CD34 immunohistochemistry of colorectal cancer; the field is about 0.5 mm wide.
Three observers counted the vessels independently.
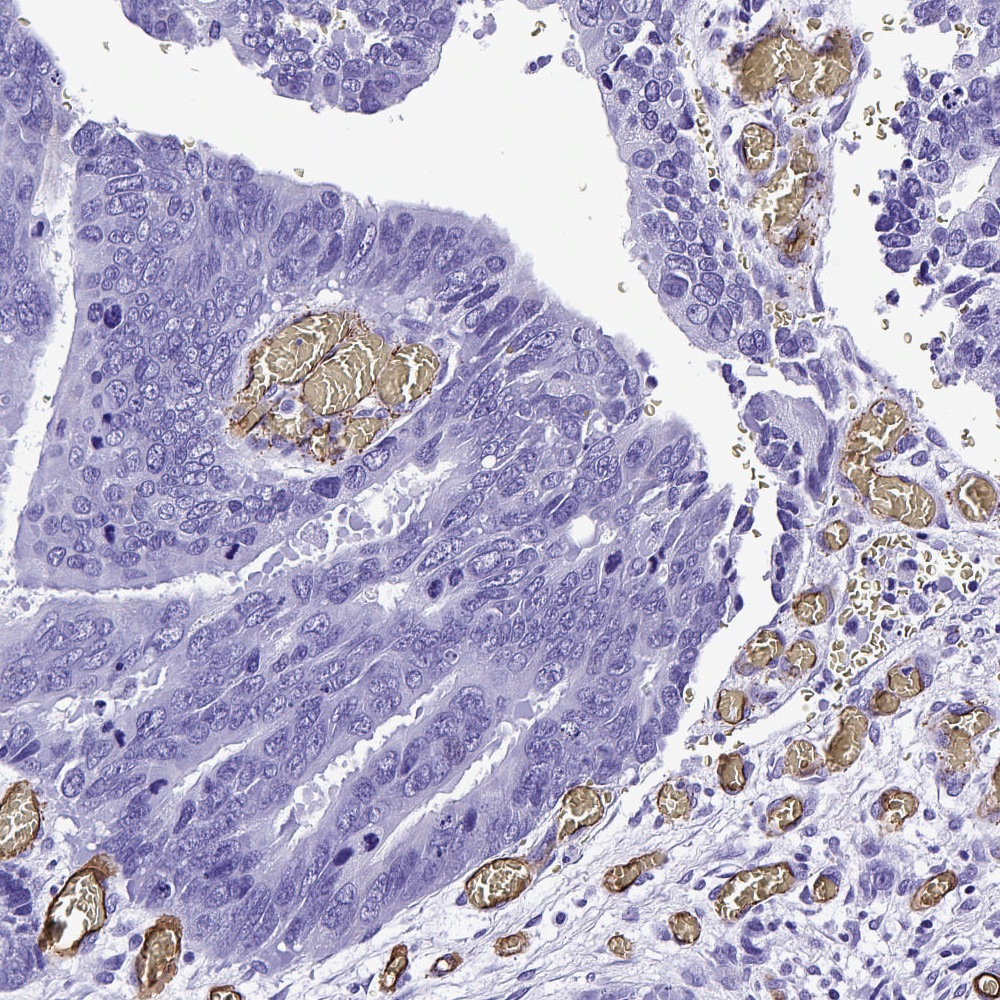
Vessel count, median: 35
Range across observers: 32 to 38
Microvessel density: about 140 per mm²